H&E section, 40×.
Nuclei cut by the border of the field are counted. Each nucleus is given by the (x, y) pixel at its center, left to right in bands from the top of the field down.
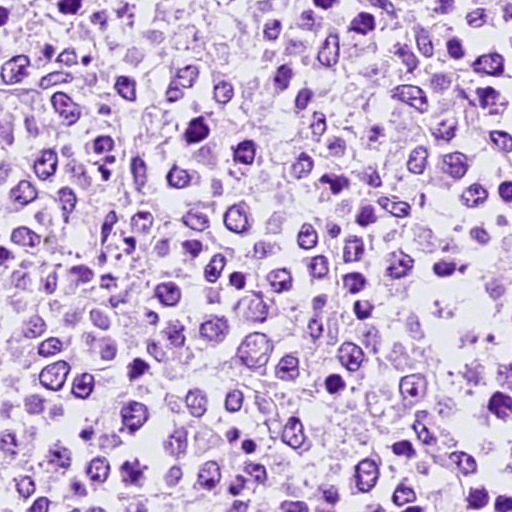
Nuclei:
(3, 15), (47, 51), (67, 57), (68, 5), (86, 59), (99, 18), (126, 13), (272, 28), (295, 47), (309, 20)
(323, 3), (329, 51), (362, 23), (385, 6), (407, 58), (424, 42), (444, 6), (454, 48), (476, 17), (506, 11)
(15, 69), (31, 124), (55, 78), (65, 106), (104, 109), (125, 87), (174, 92), (188, 75), (223, 91), (282, 76)
(303, 97), (317, 123), (411, 96), (440, 82), (489, 64), (491, 99), (3, 171), (6, 130), (45, 163), (78, 173)
(102, 143), (104, 164), (138, 170), (177, 176), (196, 130), (245, 152), (302, 165), (335, 181), (337, 146), (374, 179)
(376, 132), (417, 159), (445, 130), (455, 163), (501, 139), (505, 190), (3, 254), (23, 192), (24, 236), (65, 201)
(107, 225), (129, 244), (141, 221), (162, 247), (192, 246), (197, 220), (235, 218), (263, 248), (306, 236), (334, 231)
(353, 249), (366, 214), (394, 206), (473, 195), (480, 234), (23, 281), (50, 282), (73, 316), (82, 272), (99, 319)
(102, 257), (108, 280), (118, 298), (152, 317), (168, 292), (214, 267), (237, 280), (251, 308), (280, 279), (319, 265)
(319, 300), (354, 282), (363, 309), (399, 264), (444, 268), (462, 267), (494, 288), (33, 326), (49, 346), (54, 374)
(107, 347), (136, 368), (155, 350), (175, 333), (214, 328), (255, 349), (287, 368), (315, 325), (332, 327), (334, 383)
(350, 355), (368, 336), (471, 374), (505, 375), (9, 444), (34, 404), (56, 410), (82, 385), (86, 432), (108, 440)
(133, 415), (176, 441), (196, 401), (232, 434), (233, 400), (248, 444), (293, 432), (403, 447), (413, 386), (423, 432)
(445, 406), (499, 403), (25, 486), (40, 504), (60, 456), (78, 488), (95, 509), (99, 468), (133, 471), (173, 477)
(209, 474), (237, 484), (240, 506), (257, 471), (293, 506), (330, 494), (366, 474), (403, 495), (412, 509), (463, 462)
(477, 498), (503, 503)
The field holds 152 nuclei.